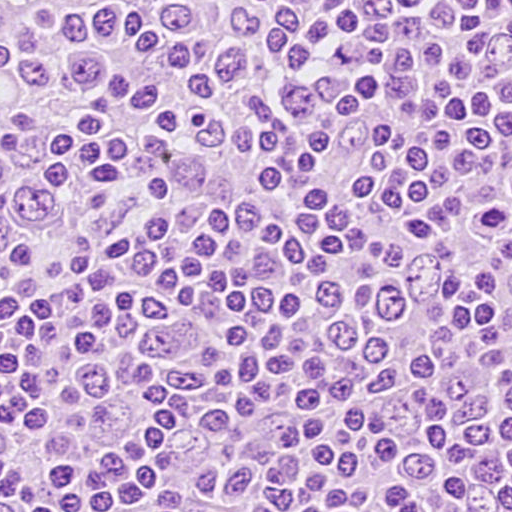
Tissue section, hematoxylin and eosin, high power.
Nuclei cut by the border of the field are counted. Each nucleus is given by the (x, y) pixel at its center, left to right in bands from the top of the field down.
The field holds 261 nuclei.
Nuclei:
(3, 55); (26, 40); (44, 18); (74, 26); (104, 21); (131, 23); (147, 40); (175, 16); (178, 55); (200, 49)
(230, 62); (242, 20); (275, 39); (286, 19); (296, 56); (316, 31); (329, 4); (346, 20); (375, 55); (376, 32)
(377, 7); (401, 60); (407, 2); (408, 27); (432, 52); (443, 14); (466, 2); (468, 21); (477, 42); (491, 2)
(499, 48); (21, 120); (32, 70); (66, 81); (85, 69); (88, 125); (99, 104); (118, 85); (144, 95); (166, 119)
(197, 119); (199, 84); (260, 109); (278, 125); (297, 99); (325, 89); (347, 104); (366, 85); (398, 85); (407, 106)
(427, 109); (442, 88); (455, 108); (459, 66); (479, 102); (486, 72); (503, 122); (504, 90); (8, 141); (28, 152)
(55, 174); (61, 144); (89, 152); (104, 172); (116, 148); (142, 163); (154, 144); (157, 187); (188, 172); (211, 134)
(242, 138); (267, 139); (270, 178); (283, 163); (288, 145); (297, 180); (305, 161); (317, 140); (352, 135); (363, 184)
(377, 160); (380, 134); (396, 142); (398, 175); (416, 190); (417, 157); (438, 175); (441, 140); (464, 161); (478, 137)
(485, 164); (504, 152); (2, 198); (2, 238); (20, 254); (32, 202); (83, 243); (98, 200); (114, 215); (117, 248)
(155, 227); (168, 249); (189, 215); (204, 244); (218, 220); (220, 192); (230, 248); (246, 215); (272, 233); (293, 250)
(305, 222); (314, 198); (331, 244); (336, 216); (355, 238); (375, 248); (392, 197); (393, 255); (417, 227); (437, 216)
(441, 249); (452, 204); (482, 193); (492, 217); (507, 250); (3, 271); (7, 306); (26, 287); (40, 308); (54, 268)
(74, 292); (79, 264); (97, 279); (102, 314); (124, 299); (143, 261); (152, 308); (167, 279); (185, 294); (190, 266)
(209, 304); (217, 281); (236, 300); (237, 274); (252, 316); (262, 264); (262, 298); (289, 304); (296, 277); (316, 263)
(327, 293); (362, 294); (364, 270); (389, 302); (423, 276); (435, 311); (450, 285); (460, 317); (466, 295); (483, 312)
(484, 281); (496, 263); (7, 362); (24, 326); (30, 383); (31, 356); (46, 331); (52, 375); (84, 340); (92, 378)
(125, 323); (144, 374); (168, 338); (184, 379); (209, 356); (221, 376); (236, 334); (248, 369); (272, 338); (278, 363)
(296, 346); (313, 369); (342, 333); (354, 370); (374, 349); (383, 381); (421, 366); (441, 334); (488, 334); (491, 357)
(504, 378); (5, 414); (19, 401); (35, 416); (56, 445); (69, 394); (75, 421); (99, 413); (153, 438); (155, 393)
(164, 419); (177, 404); (214, 420); (235, 435); (244, 406); (261, 390); (280, 389); (287, 434); (307, 399); (312, 426)
(341, 389); (342, 436); (353, 418); (375, 422); (385, 447); (419, 395); (435, 436); (436, 409); (455, 389); (470, 410)
(475, 434); (506, 429); (508, 398); (4, 508); (8, 483); (25, 493); (40, 509); (60, 475); (70, 502); (94, 480)
(100, 501); (111, 465); (129, 492); (134, 451); (145, 476); (162, 459); (169, 498); (207, 481); (225, 455); (237, 481)
(261, 509); (264, 455); (274, 476); (277, 496); (288, 465); (303, 496); (311, 508); (314, 481); (322, 454); (335, 497)
(347, 463); (357, 498); (396, 495); (409, 507); (418, 465); (454, 486); (456, 453); (480, 499); (487, 469); (505, 495)
(509, 456)